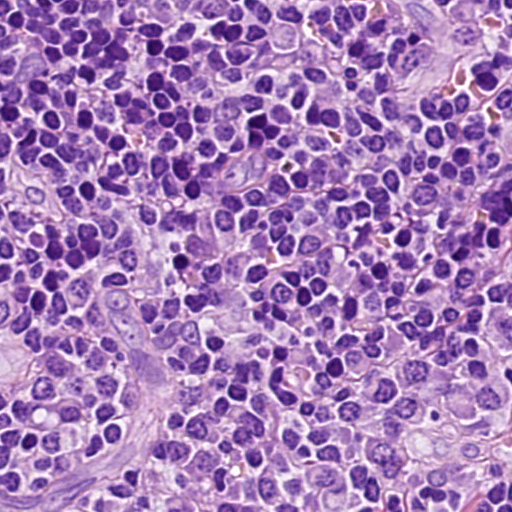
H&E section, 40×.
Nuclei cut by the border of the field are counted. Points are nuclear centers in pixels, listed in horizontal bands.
The field holds 383 nuclei.
Nuclei:
(1, 30) (5, 6) (5, 42) (15, 19) (22, 2) (32, 10) (34, 26) (44, 3) (50, 18) (51, 34)
(52, 53) (68, 6) (68, 23) (69, 47) (78, 35) (89, 6) (90, 49) (92, 23) (100, 35) (105, 61)
(106, 9) (116, 50) (119, 35) (121, 2) (126, 17) (150, 29) (154, 46) (176, 52) (184, 31) (199, 45)
(215, 8) (215, 59) (217, 28) (232, 32) (235, 13) (239, 52) (255, 32) (258, 9) (282, 35) (289, 13)
(321, 15) (333, 36) (342, 18) (356, 49) (358, 11) (372, 60) (377, 26) (391, 59) (398, 45) (412, 38)
(412, 59) (443, 1) (464, 34) (493, 22) (494, 4) (498, 58) (508, 3) (7, 65) (9, 112) (13, 95)
(30, 67) (35, 102) (37, 86) (50, 119) (55, 98) (70, 97) (84, 118) (86, 72) (114, 80) (122, 98)
(133, 116) (138, 103) (155, 80) (160, 100) (166, 118) (170, 90) (180, 72) (181, 114) (196, 84) (201, 114)
(225, 111) (233, 74) (250, 101) (263, 125) (264, 84) (280, 113) (297, 99) (312, 114) (314, 74) (330, 117)
(350, 72) (350, 85) (352, 126) (365, 96) (371, 120) (380, 81) (388, 108) (413, 121) (428, 108) (445, 110)
(447, 89) (460, 76) (461, 101) (481, 67) (486, 80) (492, 113) (504, 98) (1, 181) (3, 143) (29, 138)
(29, 154) (47, 138) (49, 161) (63, 153) (64, 191) (72, 136) (75, 152) (81, 166) (86, 189) (101, 133)
(111, 185) (114, 170) (116, 141) (130, 163) (151, 128) (158, 165) (166, 144) (169, 184) (181, 168) (184, 130)
(192, 189) (205, 169) (207, 147) (221, 157) (223, 131) (236, 173) (237, 145) (254, 139) (257, 164) (274, 153)
(278, 184) (283, 141) (299, 179) (300, 156) (316, 142) (317, 169) (339, 159) (351, 147) (367, 179) (376, 143)
(380, 162) (391, 180) (393, 138) (404, 163) (420, 161) (430, 177) (433, 160) (434, 136) (448, 170) (450, 129)
(460, 156) (467, 175) (473, 131) (492, 159) (494, 129) (6, 248) (21, 221) (30, 254) (35, 194) (37, 239)
(51, 231) (53, 250) (71, 240) (72, 204) (86, 230) (90, 247) (103, 202) (106, 226) (123, 239) (147, 214)
(168, 220) (185, 220) (193, 243) (223, 219) (232, 202) (249, 219) (254, 195) (262, 224) (275, 216) (277, 231)
(286, 245) (287, 215) (295, 202) (309, 218) (309, 244) (321, 206) (337, 193) (342, 216) (361, 209) (376, 194)
(381, 210) (386, 227) (402, 238) (423, 195) (442, 218) (460, 254) (463, 238) (478, 233) (493, 198) (493, 237)
(498, 217) (507, 206) (3, 310) (4, 272) (19, 276) (21, 293) (35, 270) (37, 300) (49, 281) (52, 316)
(59, 302) (61, 274) (74, 258) (76, 293) (94, 314) (114, 279) (116, 299) (128, 259) (148, 312) (170, 307)
(179, 261) (195, 301) (211, 272) (236, 264) (256, 273) (256, 294) (257, 315) (265, 306) (278, 313) (279, 292)
(292, 278) (304, 296) (307, 268) (316, 284) (323, 261) (329, 300) (349, 308) (365, 258) (366, 280) (378, 270)
(390, 301) (397, 287) (404, 259) (422, 285) (423, 317) (442, 267) (450, 315) (464, 278) (474, 299) (474, 315)
(498, 291) (22, 320) (33, 339) (50, 341) (55, 366) (65, 345) (74, 321) (81, 346) (95, 360) (108, 344)
(128, 329) (158, 329) (164, 340) (173, 328) (175, 362) (185, 351) (190, 332) (200, 363) (215, 342) (218, 381)
(221, 364) (241, 373) (254, 339) (255, 368) (262, 352) (268, 323) (276, 377) (280, 352) (322, 347) (322, 380)
(327, 322) (334, 367) (346, 340) (352, 357) (371, 350) (375, 334) (408, 329) (415, 371) (438, 333) (440, 358)
(453, 344) (467, 328) (470, 347) (477, 367) (505, 326) (508, 373) (2, 402) (3, 420) (9, 437) (20, 410)
(29, 441) (42, 387) (51, 441) (70, 413) (74, 384) (90, 399) (94, 445) (104, 411) (107, 384) (111, 433)
(130, 394) (175, 420) (189, 394) (197, 427) (211, 417) (220, 405) (224, 446) (237, 392) (240, 435) (252, 423)
(257, 403) (286, 397) (291, 438) (306, 409) (318, 436) (322, 413) (342, 393) (348, 410) (385, 390) (390, 424)
(405, 407) (434, 415) (488, 398) (3, 455) (9, 480) (38, 483) (42, 463) (60, 462) (63, 496) (83, 501)
(98, 505) (120, 490) (130, 477) (143, 501) (159, 452) (177, 449) (179, 504) (181, 479) (203, 460) (219, 478)
(225, 507) (254, 456) (267, 489) (279, 462) (286, 508) (293, 486) (303, 451) (324, 478) (329, 453) (359, 475)
(372, 490) (381, 452) (392, 466) (393, 501) (416, 503) (432, 493) (436, 477) (453, 499) (470, 450) (483, 507)
(496, 470) (496, 492) (505, 508)